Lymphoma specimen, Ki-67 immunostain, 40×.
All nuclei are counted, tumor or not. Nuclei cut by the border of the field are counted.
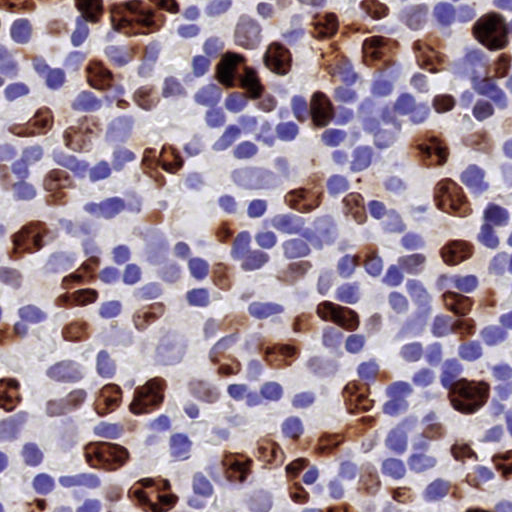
About 32% of the roughly 270 nuclei counted are positive.